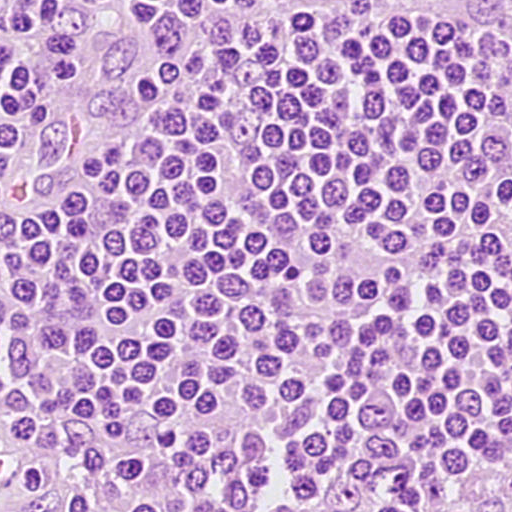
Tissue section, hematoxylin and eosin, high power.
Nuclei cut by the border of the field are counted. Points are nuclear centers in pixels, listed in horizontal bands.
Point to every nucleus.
(3, 57) (20, 21) (47, 10) (59, 43) (68, 22) (119, 57) (143, 11) (168, 34) (189, 6) (218, 1)
(220, 32) (228, 56) (244, 2) (249, 35) (267, 52) (302, 21) (305, 49) (336, 28) (351, 47) (359, 6)
(380, 46) (398, 25) (416, 48) (422, 23) (440, 58) (442, 32) (463, 47) (484, 10) (485, 44) (500, 48)
(9, 103) (18, 78) (26, 99) (38, 114) (64, 69) (99, 102) (122, 109) (146, 89) (167, 72) (172, 122)
(194, 64) (208, 102) (218, 85) (226, 119) (248, 72) (260, 97) (272, 77) (288, 106) (296, 76) (311, 94)
(327, 70) (328, 118) (340, 102) (362, 65) (371, 76) (373, 105) (396, 71) (408, 95) (424, 112) (427, 84)
(447, 105) (454, 72) (464, 123) (474, 98) (481, 69) (496, 106) (2, 162) (7, 135) (43, 184) (52, 143)
(75, 131) (92, 166) (109, 183) (111, 157) (136, 182) (151, 148) (171, 166) (182, 191) (185, 146) (204, 161)
(205, 132) (205, 182) (246, 128) (251, 152) (262, 176) (272, 135) (285, 164) (297, 139) (300, 184) (319, 137)
(319, 163) (342, 159) (357, 142) (360, 173) (385, 135) (397, 177) (408, 140) (428, 157) (435, 133) (459, 149)
(474, 167) (493, 148) (505, 191) (5, 226) (19, 192) (29, 228) (39, 250) (49, 219) (66, 249) (73, 203)
(77, 226) (113, 241) (119, 210) (142, 238) (149, 221) (158, 199) (175, 224) (197, 238) (214, 211) (224, 238)
(235, 225) (254, 241) (257, 211) (278, 198) (285, 221) (307, 207) (319, 242) (321, 220) (334, 192) (361, 205)
(374, 228) (393, 242) (395, 208) (416, 229) (434, 202) (437, 248) (443, 225) (459, 201) (462, 245) (477, 255)
(479, 211) (490, 243) (1, 311) (13, 261) (24, 290) (50, 290) (61, 270) (77, 294) (87, 263) (113, 292)
(116, 314) (128, 269) (136, 301) (149, 269) (161, 290) (194, 271) (207, 303) (213, 259) (232, 285) (236, 258)
(252, 317) (259, 268) (276, 260) (283, 302) (291, 271) (316, 289) (318, 268) (342, 289) (366, 288) (391, 274)
(399, 298) (429, 261) (433, 294) (453, 258) (455, 279) (457, 312) (478, 302) (480, 280) (499, 298) (501, 264)
(16, 348) (17, 321) (18, 366) (39, 383) (53, 336) (82, 376) (84, 339) (102, 356) (118, 374) (128, 348)
(143, 371) (157, 350) (164, 328) (189, 368) (202, 331) (220, 373) (224, 346) (267, 365) (286, 340) (312, 330)
(322, 349) (335, 382) (340, 332) (355, 361) (366, 334) (379, 357) (382, 324) (424, 324) (429, 358) (444, 330)
(450, 378) (458, 346) (486, 328) (495, 354) (509, 340) (15, 400) (23, 427) (45, 437) (47, 405) (64, 397)
(77, 431) (83, 407) (102, 392) (110, 409) (113, 427) (133, 394) (140, 428) (165, 406) (166, 438) (188, 388)
(198, 442) (205, 402) (253, 395) (291, 389) (295, 420) (314, 444) (337, 408) (342, 433) (357, 390) (373, 416)
(381, 446) (400, 384) (400, 426) (414, 408) (418, 443) (423, 385) (436, 402) (436, 437) (455, 423) (468, 401)
(477, 439) (492, 385) (502, 405) (505, 424) (31, 478) (45, 502) (71, 450) (77, 505) (92, 458) (110, 491)
(129, 468) (143, 508) (174, 505) (182, 458) (195, 478) (206, 508) (224, 461) (237, 495) (252, 448) (258, 475)
(294, 456) (304, 487) (324, 464) (338, 452) (341, 496) (360, 468) (387, 509) (400, 482) (408, 495) (429, 482)
(456, 461) (491, 505) (494, 451)
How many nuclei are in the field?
The field holds 283 nuclei.